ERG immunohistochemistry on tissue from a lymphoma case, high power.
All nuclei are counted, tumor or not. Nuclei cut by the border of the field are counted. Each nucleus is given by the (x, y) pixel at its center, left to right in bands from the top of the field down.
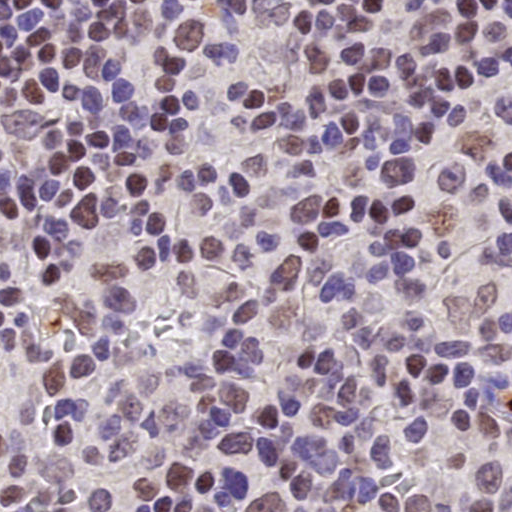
76% of the counted nuclei are positive (209 positive).
Positive:
(4, 10); (20, 53); (21, 3); (38, 37); (45, 52); (51, 3); (71, 57); (74, 31); (93, 61); (98, 30)
(104, 14); (119, 7); (120, 28); (136, 1); (141, 20); (160, 30); (188, 34); (207, 8); (212, 51); (237, 5)
(272, 15); (302, 21); (315, 58); (324, 20); (326, 1); (346, 11); (352, 53); (359, 24); (371, 5); (379, 58)
(429, 22); (436, 43); (466, 7); (466, 31); (488, 3); (495, 31); (507, 54); (4, 66); (10, 96); (22, 123)
(32, 91); (49, 79); (69, 91); (128, 110); (158, 121); (165, 83); (170, 104); (174, 65); (178, 124); (189, 100)
(236, 90); (254, 99); (263, 120); (275, 93); (284, 107); (295, 121); (315, 104); (337, 88); (349, 123); (356, 82)
(377, 85); (404, 65); (419, 79); (419, 97); (438, 106); (444, 79); (455, 116); (463, 77); (503, 108); (52, 138)
(57, 162); (75, 128); (76, 150); (82, 177); (97, 139); (100, 160); (123, 158); (135, 184); (141, 149); (166, 172)
(176, 145); (186, 180); (206, 173); (238, 184); (255, 165); (290, 144); (306, 167); (349, 144); (352, 174); (397, 171)
(424, 132); (451, 178); (474, 144); (507, 160); (8, 207); (25, 192); (40, 247); (55, 227); (57, 249); (64, 197)
(74, 248); (85, 211); (109, 208); (140, 207); (154, 223); (182, 250); (201, 202); (210, 247); (247, 216); (305, 210)
(308, 241); (330, 208); (358, 208); (378, 211); (392, 237); (402, 204); (412, 236); (442, 218); (444, 248); (479, 192)
(505, 210); (1, 318); (9, 296); (49, 275); (109, 271); (120, 299); (144, 258); (187, 283); (224, 295); (241, 256)
(244, 311); (267, 295); (282, 316); (287, 270); (316, 277); (350, 318); (409, 286); (458, 311); (484, 297); (486, 256)
(503, 259); (8, 339); (27, 339); (38, 354); (54, 377); (82, 365); (83, 321); (152, 382); (221, 361); (252, 348)
(306, 358); (324, 360); (335, 373); (365, 335); (379, 367); (394, 343); (415, 322); (415, 364); (436, 372); (487, 328)
(494, 352); (2, 446); (26, 411); (63, 433); (80, 409); (123, 445); (132, 407); (173, 414); (202, 384); (204, 402)
(207, 429); (233, 396); (235, 443); (268, 416); (285, 431); (308, 386); (322, 415); (347, 391); (347, 443); (365, 428)
(405, 391); (460, 419); (487, 424); (12, 494); (17, 465); (59, 471); (66, 497); (90, 454); (100, 499); (145, 488)
(154, 458); (163, 504); (178, 476); (184, 505); (204, 482); (266, 451); (267, 503); (288, 469); (301, 484); (336, 485)
(381, 451); (388, 502); (389, 479); (404, 486); (418, 503); (456, 460); (481, 505); (488, 476); (506, 494)